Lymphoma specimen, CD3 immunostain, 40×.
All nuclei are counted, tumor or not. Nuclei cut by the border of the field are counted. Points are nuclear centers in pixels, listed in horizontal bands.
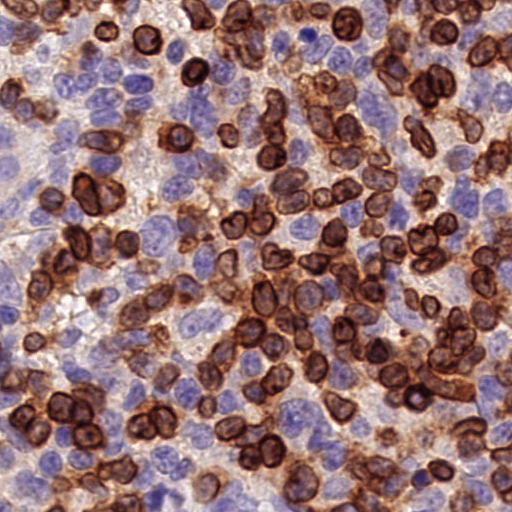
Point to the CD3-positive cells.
(21, 7), (27, 31), (54, 9), (74, 7), (92, 4), (106, 31), (146, 39), (198, 14), (237, 15), (256, 42)
(264, 15), (319, 9), (347, 23), (381, 55), (398, 39), (444, 5), (444, 32), (469, 11), (482, 51), (485, 3)
(506, 51), (10, 93), (25, 109), (193, 71), (274, 106), (319, 121), (325, 82), (342, 94), (389, 83), (396, 67)
(423, 91), (441, 79), (470, 126), (102, 140), (180, 137), (228, 134), (271, 156), (275, 133), (346, 128), (346, 156)
(379, 157), (379, 178), (418, 135), (480, 167), (498, 157), (50, 198), (77, 242), (85, 193), (100, 244), (127, 243)
(187, 244), (233, 225), (259, 204), (262, 224), (292, 202), (321, 198), (333, 232), (348, 200), (371, 229), (376, 204)
(393, 249), (422, 240), (424, 200), (445, 223), (483, 255), (40, 284), (63, 261), (133, 313), (147, 266), (158, 297)
(186, 285), (225, 290), (228, 262), (263, 299), (275, 257), (308, 297), (314, 262), (344, 275), (360, 313), (371, 291)
(374, 269), (411, 299), (429, 261), (430, 305), (455, 317), (483, 282), (483, 315), (12, 378), (33, 342), (37, 382)
(143, 367), (209, 375), (223, 354), (249, 331), (272, 345), (276, 377), (286, 320), (303, 338), (315, 366), (342, 329)
(343, 351), (377, 351), (393, 374), (418, 345), (434, 381), (441, 334), (442, 359), (463, 339), (471, 358), (504, 370)
(22, 416), (38, 433), (58, 406), (81, 412), (87, 436), (90, 394), (141, 426), (163, 420), (207, 406), (229, 427)
(251, 434), (254, 392), (339, 406), (392, 399), (416, 397), (467, 426), (469, 445), (56, 508), (60, 484), (92, 484)
(117, 469), (130, 503), (206, 488), (248, 457), (271, 450), (301, 484), (348, 507), (379, 465), (400, 475), (440, 470)
(460, 502), (501, 479), (502, 454)
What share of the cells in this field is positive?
62% (143 positive).